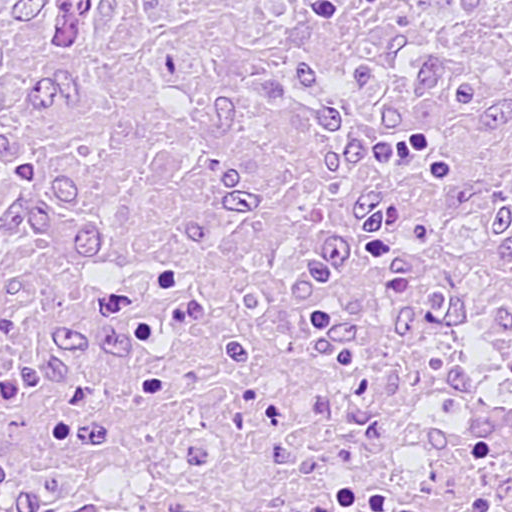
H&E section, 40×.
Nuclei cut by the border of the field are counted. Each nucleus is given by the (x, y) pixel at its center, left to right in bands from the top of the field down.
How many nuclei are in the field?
The field holds 80 nuclei.
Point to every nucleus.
(27, 9) (65, 30) (323, 7) (396, 43) (42, 93) (66, 85) (223, 115) (305, 73) (328, 118) (361, 75)
(390, 118) (428, 75) (464, 92) (497, 114) (25, 171) (64, 188) (231, 177) (332, 160) (354, 150) (382, 151)
(402, 149) (417, 141) (439, 168) (13, 214) (38, 219) (87, 240) (195, 230) (240, 201) (334, 250) (366, 203)
(373, 221) (376, 247) (391, 215) (501, 219) (13, 287) (112, 303) (166, 279) (178, 314) (194, 309) (249, 301)
(302, 289) (318, 270) (320, 319) (399, 265) (399, 284) (454, 313) (5, 325) (29, 376) (55, 369) (69, 338)
(116, 344) (142, 331) (237, 351) (324, 345) (342, 332) (344, 356) (403, 320) (435, 363) (458, 380) (7, 389)
(60, 430) (76, 395) (91, 433) (152, 385) (249, 394) (272, 411) (322, 404) (361, 416) (372, 431) (436, 437)
(481, 427) (1, 474) (26, 502) (87, 508) (196, 455) (282, 455) (345, 496) (377, 502) (480, 450) (480, 504)